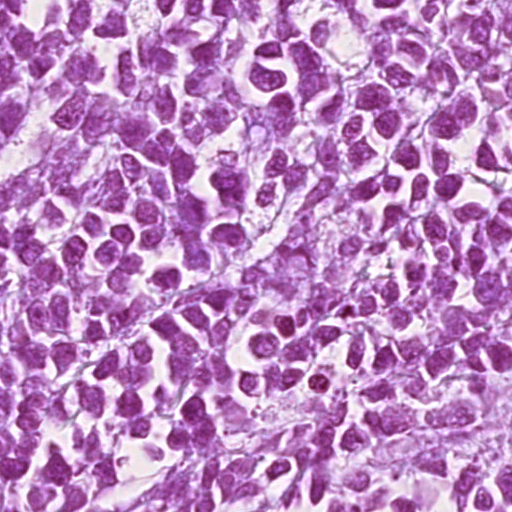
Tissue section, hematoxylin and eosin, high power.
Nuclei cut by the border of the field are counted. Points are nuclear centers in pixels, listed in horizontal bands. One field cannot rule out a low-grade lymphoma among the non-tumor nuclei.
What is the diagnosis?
Diffuse large B-cell lymphoma (DLBCL).
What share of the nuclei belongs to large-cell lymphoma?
184 of 192 nuclei (96%) belong to lymphoma cells.
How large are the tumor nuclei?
The typical tumor nucleus covers about 1.5 times the area of a non-tumor nucleus.
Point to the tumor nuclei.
(3, 19); (12, 6); (24, 44); (47, 53); (52, 15); (79, 17); (112, 26); (160, 58); (164, 6); (179, 35)
(194, 7); (205, 53); (223, 8); (234, 46); (249, 9); (269, 50); (284, 6); (286, 30); (304, 57); (320, 33)
(353, 14); (381, 52); (386, 3); (392, 23); (411, 49); (429, 11); (468, 57); (479, 30); (506, 22); (7, 72)
(10, 115); (57, 90); (70, 112); (83, 70); (99, 118); (125, 72); (165, 103); (216, 118); (230, 92); (266, 78)
(282, 101); (284, 123); (311, 85); (331, 108); (352, 127); (373, 97); (387, 122); (397, 76); (445, 125); (465, 110)
(489, 75); (507, 83); (23, 188); (114, 191); (131, 168); (134, 130); (155, 152); (158, 185); (164, 137); (181, 165)
(195, 134); (228, 186); (295, 175); (329, 154); (360, 153); (365, 190); (391, 183); (408, 157); (419, 187); (440, 161)
(448, 186); (486, 157); (4, 235); (23, 233); (30, 251); (51, 211); (74, 193); (74, 250); (91, 224); (106, 252)
(122, 234); (146, 213); (150, 239); (192, 233); (228, 234); (265, 194); (350, 247); (377, 247); (392, 216); (434, 228)
(442, 253); (470, 212); (497, 230); (505, 207); (2, 260); (4, 286); (38, 316); (47, 271); (60, 309); (100, 305)
(116, 280); (125, 315); (129, 263); (166, 278); (217, 299); (243, 304); (252, 275); (282, 287); (323, 299); (367, 305)
(390, 293); (398, 317); (414, 275); (444, 286); (475, 259); (479, 316); (488, 288); (7, 373); (32, 354); (63, 355)
(94, 331); (120, 371); (141, 351); (164, 326); (179, 367); (183, 344); (202, 375); (208, 325); (220, 368); (247, 382)
(263, 345); (271, 377); (285, 325); (291, 377); (297, 350); (318, 383); (327, 334); (355, 353); (384, 359); (411, 350)
(439, 360); (460, 331); (475, 363); (476, 383); (499, 356); (5, 401); (26, 445); (28, 420); (32, 402); (92, 400)
(92, 446); (129, 404); (139, 427); (178, 438); (193, 410); (203, 433); (232, 415); (323, 436); (351, 440); (379, 391)
(395, 419); (417, 389); (449, 416); (10, 469); (40, 497); (56, 470); (73, 498); (105, 473); (205, 502); (210, 472)
(226, 481); (244, 490); (277, 469); (290, 495); (302, 457); (317, 488); (336, 506); (354, 508); (359, 482); (402, 505)
(433, 467); (464, 484); (483, 500); (505, 482)
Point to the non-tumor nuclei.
(449, 74); (493, 97); (318, 193); (456, 251); (259, 316); (300, 317); (346, 312); (17, 332)